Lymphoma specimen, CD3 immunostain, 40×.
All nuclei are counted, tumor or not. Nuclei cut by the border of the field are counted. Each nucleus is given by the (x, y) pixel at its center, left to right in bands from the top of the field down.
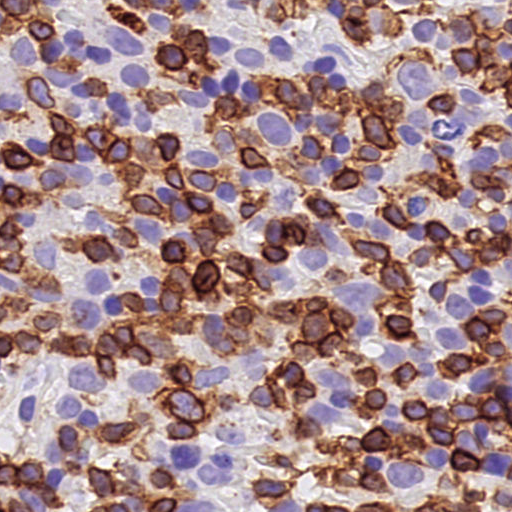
Positive:
(1, 19) (15, 5) (40, 29) (51, 51) (127, 17) (133, 3) (160, 3) (170, 56) (182, 30) (195, 45)
(275, 12) (352, 29) (355, 11) (370, 1) (459, 30) (463, 59) (484, 52) (508, 26) (39, 92) (60, 124)
(95, 86) (225, 106) (285, 91) (304, 102) (316, 86) (345, 104) (440, 103) (494, 77) (508, 93) (1, 182)
(16, 159) (61, 147) (95, 137) (117, 151) (133, 173) (141, 146) (167, 145) (173, 177) (249, 136) (251, 158)
(311, 147) (345, 179) (368, 153) (376, 131) (448, 187) (480, 182) (493, 131) (9, 229) (12, 195) (12, 244)
(97, 249) (125, 237) (145, 204) (171, 251) (179, 210) (199, 202) (205, 239) (220, 223) (247, 209) (274, 231)
(274, 252) (295, 231) (322, 207) (372, 249) (393, 215) (416, 231) (420, 255) (437, 230) (472, 234) (488, 253)
(495, 193) (501, 241) (2, 311) (13, 262) (19, 303) (132, 301) (169, 299) (181, 277) (205, 276) (237, 263)
(242, 314) (259, 273) (316, 303) (336, 275) (341, 317) (390, 276) (461, 257) (492, 315) (4, 346) (27, 340)
(45, 321) (73, 345) (106, 365) (107, 344) (123, 334) (138, 353) (181, 373) (225, 346) (293, 375) (303, 350)
(314, 325) (329, 343) (365, 376) (398, 324) (404, 373) (457, 361) (476, 328) (495, 347) (66, 436) (116, 431)
(180, 429) (185, 405) (225, 402) (305, 389) (309, 427) (353, 443) (374, 398) (375, 440) (414, 409) (438, 416)
(439, 435) (465, 410) (491, 407) (503, 392) (509, 414) (7, 473) (16, 506) (31, 472) (51, 498) (99, 509)
(100, 481) (117, 508) (160, 478) (163, 505) (268, 486) (283, 460) (314, 508) (335, 509) (371, 508) (373, 481)
(432, 508) (463, 460) (471, 496)
Negative:
(23, 51) (74, 39) (98, 53) (122, 40) (159, 22) (188, 4) (218, 45) (235, 4) (248, 56) (279, 47)
(335, 8) (375, 20) (406, 1) (423, 30) (490, 15) (504, 50) (9, 101) (60, 76) (72, 110) (79, 90)
(117, 104) (134, 75) (142, 121) (161, 97) (193, 97) (209, 86) (231, 81) (249, 91) (302, 121) (307, 66)
(324, 64) (327, 123) (335, 81) (372, 91) (415, 79) (417, 118) (450, 71) (470, 96) (508, 120) (36, 146)
(51, 178) (76, 172) (84, 153) (104, 178) (202, 158) (202, 180) (225, 141) (226, 191) (244, 177) (262, 175)
(274, 128) (309, 175) (330, 164) (339, 143) (372, 172) (408, 134) (427, 162) (443, 149) (445, 130) (483, 158)
(503, 176) (506, 149) (24, 219) (45, 254) (73, 200) (92, 219) (147, 228) (164, 193) (255, 222) (285, 198)
(325, 234) (354, 219) (367, 194) (379, 228) (416, 205) (467, 197) (497, 222) (7, 283) (44, 295) (85, 313)
(96, 281) (113, 304) (149, 285) (150, 303) (278, 271) (312, 257) (357, 293) (437, 290) (458, 306) (479, 294)
(482, 276) (85, 378) (143, 380) (151, 342) (211, 376) (212, 324) (257, 373) (331, 377) (364, 324) (392, 355)
(425, 368) (450, 337) (481, 380) (507, 334) (508, 371) (26, 407) (68, 406) (87, 418) (230, 435) (260, 396)
(323, 412) (342, 398) (391, 410) (391, 426) (438, 389) (466, 442) (480, 431) (32, 500) (52, 453) (53, 476)
(79, 455) (134, 504) (185, 455) (194, 506) (207, 473) (221, 459) (285, 506) (372, 461) (404, 473) (436, 457)
(496, 463) (502, 498)
52% of the counted nuclei are positive (143 of 275).